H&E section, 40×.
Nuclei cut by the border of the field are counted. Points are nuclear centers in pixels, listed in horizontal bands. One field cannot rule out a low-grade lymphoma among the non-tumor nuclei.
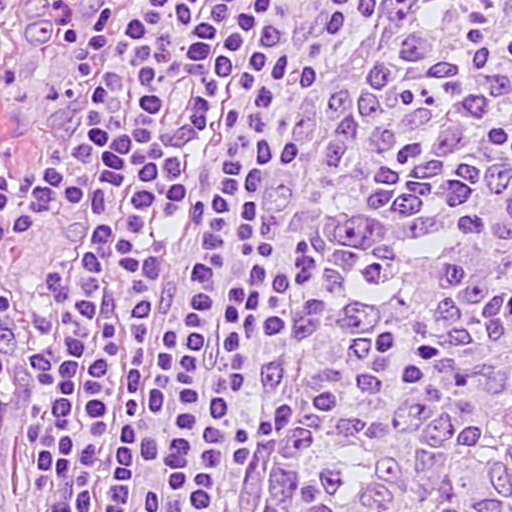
Tumor nuclei:
None.
Non-tumor nuclei:
(2, 4); (35, 8); (38, 32); (60, 13); (70, 35); (81, 54); (87, 8); (97, 41); (102, 19); (121, 47)
(135, 29); (139, 54); (151, 16); (157, 2); (161, 55); (162, 39); (182, 12); (198, 50); (204, 30); (218, 12)
(233, 41); (245, 21); (257, 60); (260, 5); (269, 35); (301, 33); (314, 48); (319, 23); (335, 21); (338, 1)
(366, 6); (400, 14); (414, 47); (474, 35); (476, 17); (480, 57); (509, 47); (9, 76); (20, 95); (51, 93)
(66, 111); (68, 93); (69, 126); (84, 68); (93, 117); (98, 94); (112, 80); (112, 123); (113, 105); (142, 119)
(145, 74); (149, 103); (160, 77); (172, 68); (180, 95); (197, 121); (198, 105); (202, 79); (210, 86); (222, 66)
(230, 118); (246, 80); (255, 121); (263, 97); (278, 67); (282, 124); (292, 76); (305, 119); (307, 76); (338, 103)
(347, 127); (367, 103); (377, 76); (406, 96); (416, 117); (423, 92); (429, 99); (442, 69); (451, 87); (473, 105)
(498, 84); (3, 183); (26, 182); (52, 176); (55, 154); (82, 151); (98, 136); (111, 160); (111, 177); (121, 143)
(136, 158); (140, 135); (147, 171); (153, 150); (165, 139); (170, 167); (176, 191); (182, 135); (227, 185); (231, 148)
(231, 167); (243, 141); (251, 179); (263, 152); (288, 152); (334, 151); (384, 141); (385, 175); (408, 152); (418, 187)
(426, 169); (447, 141); (468, 173); (497, 135); (498, 177); (1, 231); (2, 200); (15, 252); (21, 223); (41, 198)
(73, 194); (75, 231); (98, 201); (100, 233); (100, 251); (122, 245); (134, 223); (141, 199); (157, 245); (169, 208)
(197, 212); (210, 240); (216, 223); (219, 204); (244, 231); (246, 248); (248, 210); (264, 248); (266, 223); (276, 198)
(301, 246); (317, 243); (358, 231); (379, 198); (382, 252); (405, 204); (420, 226); (454, 192); (469, 223); (500, 230)
(508, 205); (3, 303); (53, 281); (61, 293); (66, 317); (84, 308); (88, 284); (90, 262); (106, 303); (128, 263)
(139, 285); (140, 309); (151, 267); (167, 296); (191, 319); (199, 272); (201, 301); (216, 259); (230, 313); (236, 295)
(251, 300); (256, 274); (272, 301); (279, 283); (302, 275); (304, 260); (310, 309); (332, 282); (343, 259); (358, 316)
(371, 272); (447, 310); (450, 275); (472, 293); (492, 306); (508, 309); (6, 320); (6, 340); (23, 381); (39, 361)
(41, 323); (44, 378); (67, 368); (74, 346); (80, 329); (97, 367); (107, 330); (110, 348); (132, 380); (137, 357)
(138, 332); (160, 380); (164, 360); (169, 338); (184, 377); (187, 362); (194, 341); (210, 351); (218, 383); (231, 341)
(236, 381); (237, 360); (249, 325); (270, 375); (272, 325); (305, 327); (327, 375); (358, 348); (368, 382); (380, 363)
(384, 341); (411, 373); (420, 328); (426, 351); (443, 364); (454, 337); (460, 379); (489, 378); (494, 328); (33, 431)
(35, 410); (46, 439); (61, 407); (61, 423); (65, 445); (66, 387); (91, 386); (95, 408); (97, 428); (127, 434)
(130, 406); (155, 400); (185, 420); (187, 394); (212, 435); (217, 407); (240, 435); (265, 427); (281, 416); (294, 441)
(310, 420); (324, 401); (349, 425); (376, 430); (410, 415); (432, 393); (437, 430); (468, 435); (41, 482); (44, 460)
(59, 506); (60, 465); (65, 487); (82, 478); (82, 501); (87, 455); (113, 508); (118, 492); (121, 473); (123, 456)
(148, 448); (151, 502); (172, 505); (176, 453); (176, 479); (199, 498); (203, 479); (210, 457); (240, 454); (250, 493)
(269, 507); (281, 485); (308, 492); (318, 508); (330, 479); (375, 495); (389, 470); (422, 458); (445, 489); (488, 505)
(500, 478)
None of the 291 nuclei belongs to large-cell lymphoma.